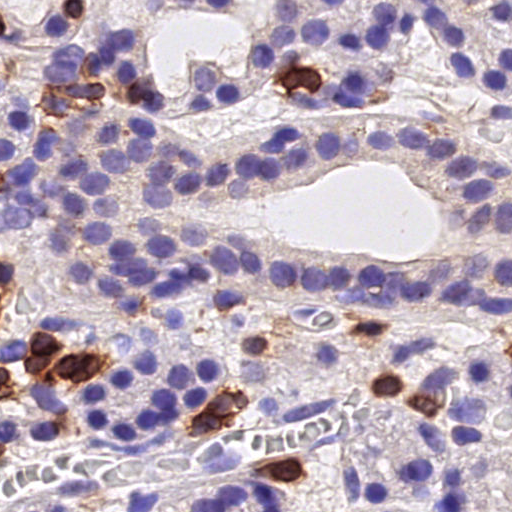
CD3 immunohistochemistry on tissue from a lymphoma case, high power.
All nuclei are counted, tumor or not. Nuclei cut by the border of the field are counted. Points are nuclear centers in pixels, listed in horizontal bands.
10% of the counted nuclei are positive (16 of 168).
Positive:
(73, 7); (53, 104); (86, 90); (302, 78); (2, 375); (35, 364); (45, 344); (61, 367); (85, 368); (253, 344)
(369, 327); (203, 423); (224, 403); (387, 385); (424, 404); (287, 470)
Negative:
(55, 26); (68, 54); (91, 63); (106, 54); (121, 40); (153, 4); (216, 2); (262, 55); (282, 35); (286, 8)
(315, 31); (335, 1); (349, 40); (375, 35); (382, 12); (405, 23); (435, 17); (454, 34); (502, 11); (506, 59)
(17, 121); (59, 72); (126, 73); (141, 126); (154, 102); (200, 103); (204, 78); (227, 92); (348, 100); (354, 82)
(461, 65); (494, 79); (500, 112); (6, 149); (21, 173); (44, 145); (73, 167); (94, 183); (108, 134); (114, 161)
(138, 149); (160, 173); (167, 149); (188, 159); (188, 184); (217, 174); (237, 188); (247, 166); (270, 146); (270, 168)
(286, 134); (296, 158); (327, 145); (348, 146); (379, 139); (412, 138); (439, 148); (460, 167); (478, 190); (490, 134)
(497, 171); (17, 218); (23, 197); (74, 204); (96, 233); (105, 206); (121, 249); (148, 226); (157, 196); (159, 246)
(192, 234); (238, 241); (480, 218); (503, 218); (4, 271); (80, 271); (111, 287); (129, 267); (129, 306); (144, 276)
(165, 289); (175, 319); (199, 273); (223, 260); (226, 299); (250, 262); (281, 274); (314, 279); (322, 319); (340, 277)
(350, 294); (371, 275); (393, 284); (415, 290); (456, 292); (497, 305); (503, 273); (12, 351); (60, 324); (122, 342)
(122, 378); (146, 363); (148, 336); (180, 376); (208, 370); (252, 372); (326, 354); (410, 348); (439, 378); (477, 372)
(7, 430); (45, 431); (48, 399); (93, 393); (97, 418); (124, 431); (147, 418); (164, 398); (194, 396); (231, 435)
(255, 441); (268, 405); (274, 443); (290, 438); (307, 410); (308, 433); (344, 424); (432, 436); (465, 434); (468, 411)
(8, 489); (20, 478); (32, 472); (49, 474); (62, 460); (75, 487); (80, 469); (95, 463); (113, 479); (130, 467)
(141, 501); (173, 463); (207, 505); (209, 452); (223, 462); (231, 494); (266, 498); (351, 483); (375, 491); (416, 469)
(449, 504); (452, 477)